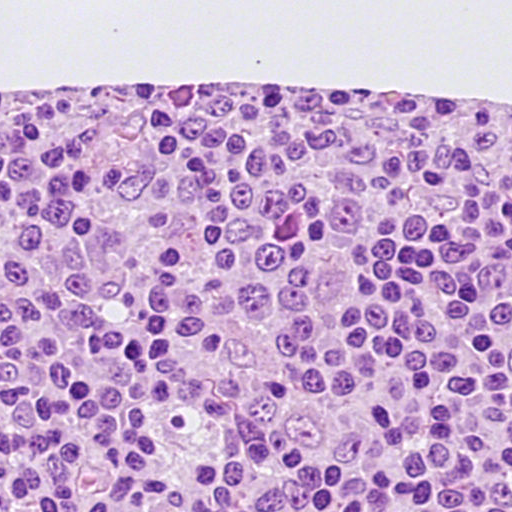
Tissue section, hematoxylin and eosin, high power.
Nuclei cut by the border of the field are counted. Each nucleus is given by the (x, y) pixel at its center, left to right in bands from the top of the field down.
Nuclei:
(21, 117); (45, 111); (63, 105); (96, 90); (134, 123); (144, 89); (159, 118); (181, 94); (192, 127); (205, 89)
(219, 105); (248, 111); (271, 94); (307, 101); (339, 96); (354, 113); (383, 123); (391, 95); (404, 105); (420, 122)
(444, 106); (482, 116); (1, 161); (4, 190); (16, 140); (20, 169); (30, 130); (52, 156); (57, 185); (73, 148)
(79, 180); (87, 134); (111, 177); (136, 182); (159, 188); (167, 144); (186, 151); (186, 189); (195, 164); (204, 177)
(213, 137); (232, 174); (235, 143); (256, 161); (276, 163); (280, 137); (295, 150); (320, 138); (349, 182); (362, 153)
(380, 181); (391, 165); (415, 160); (431, 177); (442, 156); (460, 158); (471, 189); (480, 174); (485, 139); (505, 182)
(27, 197); (30, 238); (33, 210); (57, 211); (72, 255); (81, 225); (157, 219); (212, 233); (213, 194); (216, 213)
(240, 230); (241, 195); (273, 203); (287, 226); (296, 192); (296, 249); (311, 206); (315, 229); (344, 215); (359, 254)
(384, 248); (386, 226); (394, 195); (406, 254); (414, 227); (439, 233); (442, 202); (455, 251); (469, 211); (471, 232)
(489, 199); (492, 227); (497, 252); (506, 208); (509, 242); (4, 313); (15, 271); (26, 308); (50, 299); (78, 284)
(82, 316); (109, 289); (127, 299); (142, 314); (158, 298); (167, 278); (168, 256); (191, 303); (212, 284); (223, 305)
(224, 257); (253, 295); (268, 256); (293, 298); (298, 276); (329, 285); (350, 316); (366, 285); (376, 315); (381, 269)
(390, 291); (409, 275); (416, 307); (423, 257); (443, 281); (457, 308); (461, 277); (467, 292); (474, 265); (492, 276)
(501, 312); (7, 370); (10, 334); (13, 352); (47, 345); (58, 374); (94, 343); (112, 339); (120, 372); (132, 349)
(140, 365); (155, 323); (158, 347); (166, 365); (177, 375); (189, 326); (211, 342); (239, 353); (286, 345); (302, 327)
(307, 353); (313, 380); (329, 320); (332, 357); (342, 382); (356, 337); (365, 364); (377, 344); (393, 346); (401, 324)
(415, 360); (421, 379); (423, 330); (442, 361); (451, 340); (476, 321); (481, 341); (495, 380); (496, 358); (509, 360)
(4, 443); (12, 394); (17, 441); (23, 414); (43, 407); (44, 440); (60, 406); (78, 389); (88, 408); (101, 439)
(106, 423); (110, 398); (129, 435); (135, 390); (135, 416); (145, 444); (159, 390); (176, 421); (189, 389); (213, 406)
(228, 387); (231, 441); (248, 429); (262, 408); (276, 440); (277, 389); (302, 430); (347, 447); (374, 447); (380, 415)
(393, 435); (396, 386); (410, 424); (439, 412); (439, 430); (461, 384); (473, 442); (494, 414); (498, 398); (2, 471)
(19, 488); (31, 478); (47, 505); (56, 469); (62, 491); (69, 452); (98, 507); (113, 455); (121, 487); (134, 461)
(136, 498); (154, 485); (174, 498); (199, 506); (205, 474); (221, 495); (233, 472); (257, 451); (270, 500); (292, 457)
(295, 493); (309, 476); (321, 498); (331, 474); (352, 506); (353, 486); (377, 499); (380, 479); (404, 487); (414, 464)
(422, 491); (438, 454); (449, 497); (461, 466); (476, 495); (490, 465); (495, 509); (501, 494); (507, 454)
The field holds 249 nuclei.